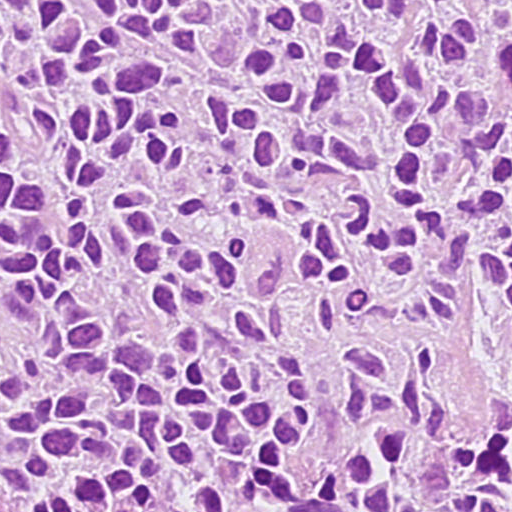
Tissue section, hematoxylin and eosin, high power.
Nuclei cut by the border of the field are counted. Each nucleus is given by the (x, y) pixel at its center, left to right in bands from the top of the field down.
The field holds 200 nuclei.
Nuclei:
(17, 2) (22, 28) (49, 10) (66, 35) (88, 48) (88, 63) (106, 35) (107, 5) (131, 2) (134, 23)
(151, 4) (161, 23) (173, 1) (182, 39) (200, 13) (223, 50) (258, 61) (281, 18) (295, 50) (311, 12)
(332, 59) (340, 39) (362, 54) (372, 2) (396, 6) (428, 38) (451, 48) (462, 29) (500, 18) (506, 59)
(28, 77) (44, 121) (55, 71) (80, 122) (99, 86) (101, 126) (122, 110) (138, 76) (144, 120) (168, 119)
(218, 113) (243, 118) (278, 91) (298, 101) (322, 90) (370, 65) (385, 87) (404, 108) (411, 74) (437, 102)
(464, 104) (478, 113) (4, 147) (4, 187) (70, 161) (88, 173) (121, 143) (155, 150) (173, 158) (225, 168)
(228, 144) (254, 180) (263, 148) (297, 163) (299, 140) (313, 143) (320, 168) (348, 154) (406, 167) (417, 133)
(441, 162) (467, 149) (488, 136) (501, 169) (7, 232) (27, 198) (29, 229) (43, 242) (73, 207) (75, 233)
(92, 247) (119, 239) (130, 199) (140, 222) (168, 237) (190, 205) (235, 207) (236, 246) (263, 206) (292, 205)
(306, 229) (324, 242) (359, 213) (378, 239) (405, 235) (407, 196) (428, 218) (439, 232) (454, 254) (465, 205)
(490, 201) (503, 231) (508, 251) (15, 306) (19, 262) (24, 289) (45, 286) (51, 262) (69, 308) (70, 263)
(146, 257) (164, 299) (168, 277) (189, 260) (191, 295) (222, 269) (268, 281) (309, 264) (324, 313) (337, 273)
(355, 299) (382, 311) (400, 264) (419, 309) (439, 306) (443, 289) (492, 268) (509, 293) (30, 367) (51, 340)
(82, 334) (84, 362) (122, 322) (122, 383) (133, 357) (169, 371) (187, 339) (193, 373) (230, 380) (247, 326)
(254, 379) (274, 321) (289, 365) (364, 361) (423, 360) (11, 386) (18, 446) (23, 422) (42, 409) (59, 441)
(68, 407) (93, 424) (96, 446) (121, 418) (146, 395) (147, 427) (171, 430) (188, 395) (201, 418) (221, 428)
(237, 397) (238, 443) (256, 413) (284, 431) (296, 389) (300, 413) (354, 404) (378, 401) (391, 446) (410, 399)
(434, 420) (496, 443) (501, 415) (16, 479) (35, 465) (40, 506) (59, 505) (88, 489) (118, 479) (131, 456)
(140, 493) (148, 467) (180, 452) (207, 500) (229, 471) (248, 488) (262, 475) (268, 452) (281, 488) (313, 506)
(328, 488) (352, 497) (358, 468) (377, 500) (433, 479) (463, 455) (465, 503) (486, 507) (489, 489) (491, 462)